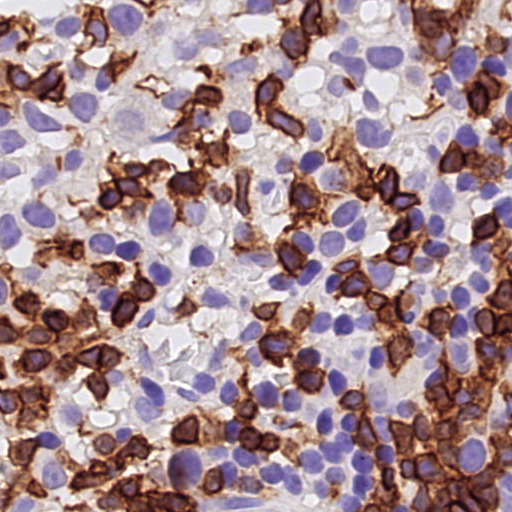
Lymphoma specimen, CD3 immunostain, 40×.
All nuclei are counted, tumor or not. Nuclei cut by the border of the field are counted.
About 44% of the roughly 220 nuclei counted are positive.